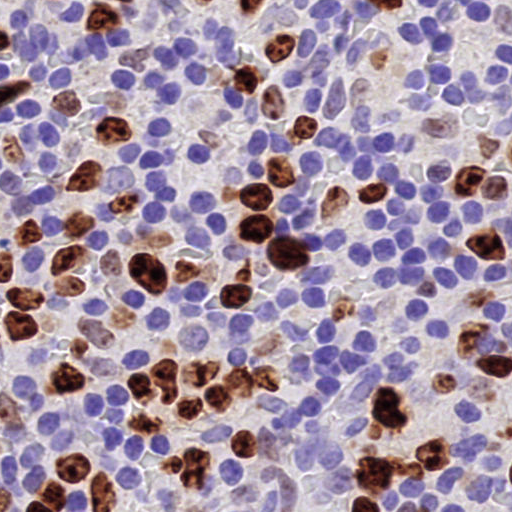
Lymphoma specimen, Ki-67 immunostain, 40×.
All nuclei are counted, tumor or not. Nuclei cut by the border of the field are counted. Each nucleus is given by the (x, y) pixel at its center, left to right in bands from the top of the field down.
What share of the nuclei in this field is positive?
32%: 86 of 268.
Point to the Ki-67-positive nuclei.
(3, 39), (101, 16), (134, 57), (249, 5), (278, 47), (379, 57), (386, 3), (503, 17), (12, 89), (66, 103)
(113, 99), (246, 78), (271, 102), (304, 126), (334, 100), (358, 90), (435, 126), (11, 148), (83, 176), (111, 130)
(210, 137), (279, 170), (468, 180), (487, 145), (494, 187), (20, 205), (28, 233), (78, 225), (123, 202), (160, 238)
(254, 196), (255, 227), (286, 252), (333, 200), (372, 192), (486, 244), (5, 266), (24, 296), (66, 259), (69, 286)
(111, 262), (121, 317), (147, 271), (185, 270), (234, 296), (243, 274), (342, 308), (426, 288), (478, 297), (19, 324)
(67, 377), (78, 347), (96, 332), (103, 367), (155, 381), (199, 372), (239, 381), (266, 376), (267, 346), (443, 382)
(468, 338), (495, 365), (8, 411), (144, 423), (189, 407), (217, 397), (242, 444), (264, 441), (375, 430), (388, 408)
(477, 387), (4, 499), (36, 507), (53, 495), (71, 467), (101, 493), (171, 464), (194, 466), (245, 494), (268, 473)
(286, 490), (339, 479), (364, 504), (372, 472), (407, 507), (429, 457)
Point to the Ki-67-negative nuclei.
(17, 19), (34, 41), (68, 55), (73, 11), (95, 43), (118, 37), (165, 56), (183, 46), (210, 27), (224, 37)
(225, 57), (300, 3), (307, 42), (320, 58), (322, 24), (324, 8), (339, 41), (344, 20), (354, 50), (363, 9)
(409, 32), (427, 2), (427, 23), (442, 42), (444, 10), (477, 12), (504, 53), (3, 71), (5, 115), (27, 108)
(38, 72), (57, 118), (60, 77), (122, 78), (152, 78), (158, 126), (169, 93), (195, 73), (233, 97), (250, 111)
(292, 79), (312, 98), (320, 77), (361, 118), (413, 79), (419, 101), (439, 71), (452, 94), (467, 79), (474, 96)
(495, 73), (502, 98), (503, 126), (11, 182), (26, 133), (47, 160), (48, 133), (115, 179), (128, 152), (149, 159)
(154, 179), (167, 157), (198, 152), (232, 176), (255, 168), (256, 142), (278, 141), (307, 170), (328, 136), (347, 151)
(363, 167), (364, 143), (383, 141), (388, 172), (405, 142), (405, 188), (437, 172), (41, 196), (51, 225), (97, 238)
(102, 212), (144, 229), (154, 211), (166, 194), (181, 214), (197, 237), (202, 202), (217, 223), (234, 251), (281, 226)
(287, 203), (304, 217), (312, 241), (334, 238), (358, 253), (374, 219), (383, 249), (394, 205), (404, 237), (408, 216)
(413, 255), (430, 192), (437, 211), (438, 248), (452, 227), (471, 211), (504, 228), (32, 257), (57, 302), (94, 305)
(132, 297), (158, 319), (174, 294), (191, 309), (195, 291), (217, 318), (266, 310), (286, 297), (313, 296), (316, 273)
(367, 313), (384, 277), (409, 273), (415, 308), (444, 276), (465, 265), (493, 310), (494, 271), (37, 355), (137, 358)
(194, 338), (235, 356), (239, 322), (253, 360), (292, 330), (300, 363), (325, 331), (325, 354), (350, 360), (363, 341)
(365, 382), (394, 359), (401, 373), (409, 343), (436, 327), (485, 341), (507, 329), (23, 385), (36, 401), (48, 422)
(61, 439), (92, 403), (111, 437), (114, 415), (116, 395), (135, 447), (159, 443), (216, 432), (270, 402), (287, 418)
(309, 405), (312, 425), (327, 384), (357, 426), (465, 411), (468, 447), (7, 468), (31, 454), (33, 478), (76, 501)
(128, 477), (230, 471), (270, 501), (308, 452), (332, 455), (389, 499), (410, 487), (429, 501), (448, 478), (452, 508)
(479, 488), (491, 461)